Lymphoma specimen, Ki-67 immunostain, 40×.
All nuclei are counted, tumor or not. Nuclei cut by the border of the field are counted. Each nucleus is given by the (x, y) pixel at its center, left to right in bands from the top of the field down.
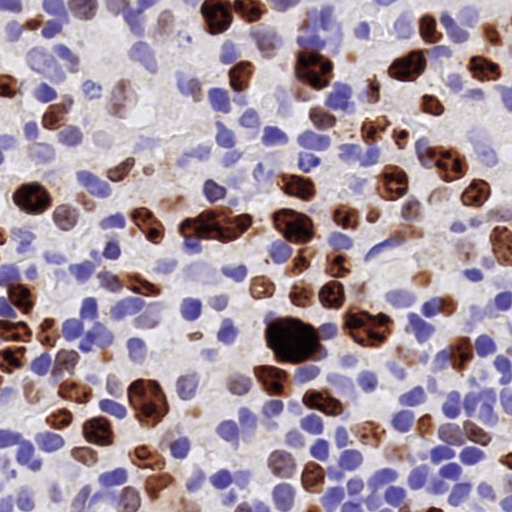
39% of the counted nuclei are positive (90 of 232).
Positive:
(35, 22); (82, 8); (114, 4); (162, 26); (216, 15); (249, 8); (266, 39); (429, 29); (490, 33); (7, 86)
(54, 116); (121, 98); (195, 89); (240, 75); (313, 69); (321, 117); (373, 90); (408, 66); (431, 105); (483, 69)
(120, 170); (213, 191); (296, 185); (373, 128); (391, 181); (400, 137); (423, 151); (449, 163); (2, 236); (32, 198)
(65, 217); (84, 200); (147, 223); (215, 224); (293, 225); (345, 215); (372, 214); (406, 231); (411, 208); (439, 194)
(465, 250); (476, 193); (500, 213); (501, 245); (21, 296); (110, 281); (142, 286); (260, 286); (300, 261); (301, 293)
(332, 294); (337, 264); (422, 278); (447, 305); (11, 358); (14, 330); (47, 332); (64, 362); (105, 356); (238, 383)
(273, 380); (291, 339); (365, 326); (408, 355); (460, 352); (32, 391); (59, 418); (74, 391); (98, 431); (113, 386)
(147, 400); (187, 385); (322, 400); (369, 432); (425, 425); (451, 433); (475, 433); (85, 455); (129, 499); (146, 456)
(157, 484); (243, 507); (281, 464); (312, 477); (313, 508); (396, 451); (405, 508); (434, 509); (506, 459); (507, 482)
Negative:
(10, 4); (12, 31); (51, 29); (56, 9); (63, 51); (133, 20); (144, 56); (145, 4); (228, 52); (282, 4)
(310, 42); (313, 21); (327, 17); (362, 30); (385, 1); (403, 25); (439, 52); (460, 23); (45, 64); (45, 93)
(92, 90); (181, 82); (219, 99); (240, 99); (249, 119); (283, 101); (339, 97); (455, 82); (474, 94); (505, 95)
(6, 141); (30, 130); (41, 152); (70, 136); (93, 183); (102, 139); (145, 143); (200, 151); (224, 136); (231, 158)
(274, 136); (307, 161); (313, 141); (349, 152); (370, 156); (482, 145); (22, 239); (111, 249); (113, 220); (192, 246)
(279, 251); (339, 240); (381, 246); (457, 226); (6, 308); (8, 273); (31, 270); (53, 256); (82, 270); (89, 309)
(127, 307); (149, 315); (165, 264); (190, 307); (200, 272); (218, 300); (234, 271); (269, 315); (400, 297); (473, 275)
(476, 312); (491, 309); (503, 300); (41, 364); (72, 329); (84, 346); (99, 335); (136, 349); (209, 353); (226, 331)
(306, 373); (322, 355); (328, 330); (349, 361); (367, 380); (395, 369); (419, 327); (431, 383); (439, 361); (484, 345)
(503, 368); (9, 438); (49, 441); (112, 408); (180, 447); (229, 432); (246, 423); (272, 407); (294, 406); (294, 438)
(312, 423); (341, 437); (342, 384); (403, 420); (413, 396); (452, 404); (470, 402); (487, 414); (488, 395); (506, 399)
(6, 503); (25, 451); (25, 498); (34, 464); (55, 492); (79, 499); (104, 497); (112, 477); (195, 480); (221, 479)
(229, 498); (242, 477); (261, 506); (283, 496); (320, 450); (332, 498); (335, 472); (349, 459); (351, 507); (355, 485)
(374, 500); (381, 477); (386, 509); (394, 494); (418, 476); (437, 485); (440, 453); (450, 470); (458, 493); (470, 455)
(484, 488); (506, 504)